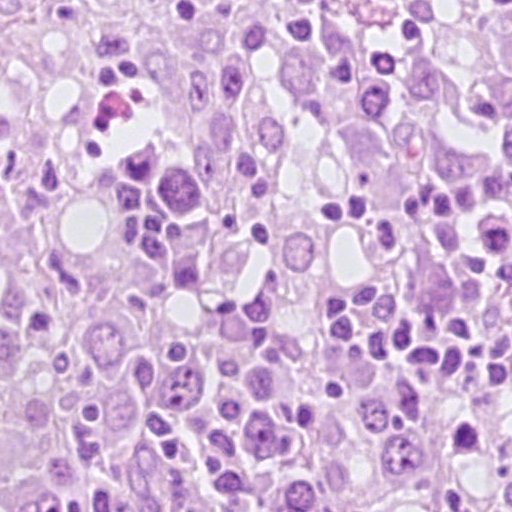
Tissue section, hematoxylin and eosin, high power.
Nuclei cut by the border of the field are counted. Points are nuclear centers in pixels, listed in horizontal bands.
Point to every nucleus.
(65, 11) (111, 45) (184, 9) (209, 40) (223, 8) (255, 36) (300, 28) (331, 37) (382, 62) (410, 29)
(421, 10) (107, 76) (111, 110) (128, 68) (136, 94) (197, 90) (231, 80) (296, 72) (313, 106) (341, 71)
(374, 99) (424, 87) (486, 108) (9, 161) (49, 176) (93, 148) (140, 163) (178, 190) (202, 162) (220, 130)
(245, 164) (259, 187) (270, 133) (363, 177) (493, 185) (507, 144) (127, 194) (130, 228) (152, 223) (152, 247)
(172, 231) (228, 220) (259, 233) (298, 252) (332, 210) (356, 205) (385, 230) (411, 206) (425, 192) (442, 204)
(446, 234) (465, 196) (494, 231) (12, 303) (61, 270) (137, 301) (157, 288) (187, 275) (226, 306) (257, 309)
(270, 276) (335, 306) (365, 295) (384, 306) (473, 262) (505, 271) (40, 321) (60, 362) (86, 375) (105, 345)
(143, 372) (176, 352) (228, 367) (258, 334) (259, 382) (271, 355) (288, 345) (341, 328) (353, 350) (376, 345)
(402, 335) (423, 355) (451, 360) (458, 327) (475, 350) (496, 371) (499, 347) (37, 413) (68, 400) (84, 442)
(90, 411) (119, 408) (157, 424) (169, 446) (180, 388) (222, 441) (229, 409) (264, 437) (303, 415) (333, 389)
(372, 414) (397, 421) (407, 398) (464, 436) (29, 507) (49, 502) (62, 470) (73, 506) (100, 501) (138, 482)
(146, 460) (175, 477) (213, 463) (228, 482) (299, 495) (335, 475) (400, 454) (452, 499) (508, 493)
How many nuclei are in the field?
The field holds 119 nuclei.